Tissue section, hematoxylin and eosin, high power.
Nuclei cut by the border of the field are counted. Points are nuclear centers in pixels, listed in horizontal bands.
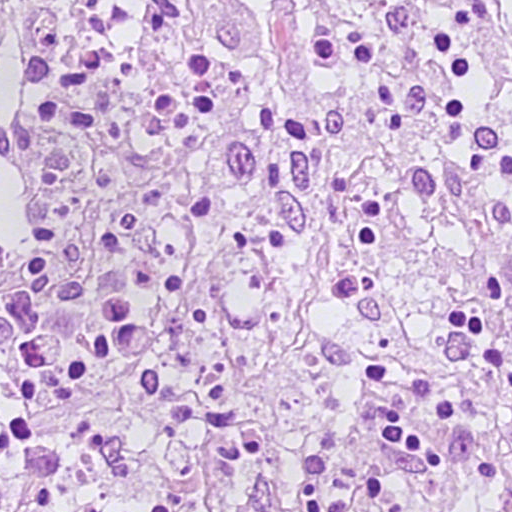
The field holds 141 nuclei.
Nuclei:
(44, 27); (90, 59); (91, 2); (96, 24); (118, 13); (156, 21); (166, 7); (228, 35); (323, 48); (353, 36)
(362, 53); (397, 18); (442, 41); (461, 16); (478, 8); (35, 68); (47, 110); (71, 79); (80, 119); (101, 100)
(125, 67); (154, 126); (162, 101); (180, 119); (198, 64); (202, 85); (202, 103); (234, 76); (266, 118); (333, 121)
(385, 94); (394, 121); (415, 99); (453, 107); (459, 66); (3, 142); (21, 135); (48, 177); (57, 160); (102, 180)
(114, 130); (137, 159); (190, 140); (240, 159); (273, 174); (294, 128); (299, 169); (315, 155); (338, 184); (423, 182)
(452, 180); (454, 130); (475, 160); (485, 136); (506, 163); (43, 234); (71, 252); (109, 240); (128, 220); (151, 196)
(168, 248); (200, 206); (239, 239); (275, 237); (290, 209); (366, 235); (369, 207); (500, 212); (21, 311); (36, 265)
(39, 282); (69, 290); (111, 280); (115, 309); (142, 276); (172, 283); (199, 314); (274, 315); (345, 286); (366, 283)
(368, 307); (457, 317); (493, 287); (4, 329); (40, 350); (49, 377); (60, 321); (76, 369); (100, 346); (125, 333)
(149, 380); (173, 323); (182, 357); (310, 359); (334, 352); (374, 372); (383, 342); (439, 340); (457, 346); (474, 324)
(492, 356); (509, 378); (4, 440); (20, 428); (27, 388); (62, 392); (82, 426); (97, 439); (166, 393); (168, 430)
(180, 413); (216, 391); (220, 418); (251, 440); (327, 443); (392, 416); (392, 432); (412, 442); (420, 386); (444, 409)
(460, 443); (40, 460); (44, 496); (111, 449); (120, 469); (159, 508); (173, 497); (178, 457); (228, 452); (260, 493)
(308, 489); (312, 505); (313, 464); (337, 506); (339, 483); (348, 472); (372, 486); (394, 507); (404, 458); (433, 459)
(487, 469)